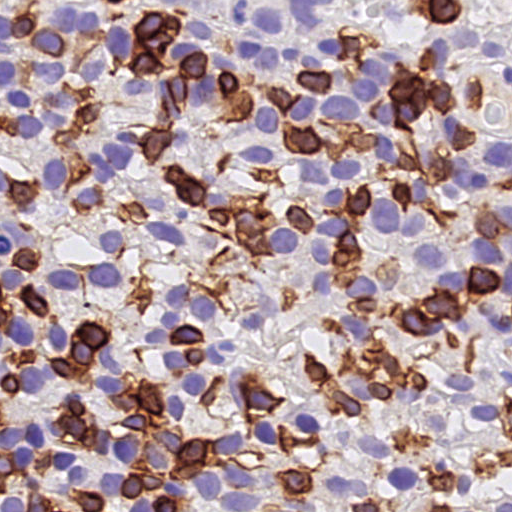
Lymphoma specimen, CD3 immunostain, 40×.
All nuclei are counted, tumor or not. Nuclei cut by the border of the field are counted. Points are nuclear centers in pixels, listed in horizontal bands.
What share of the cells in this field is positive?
33% (57 positive).
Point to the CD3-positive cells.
(21, 27) (47, 41) (144, 62) (148, 24) (156, 41) (194, 63) (351, 43) (443, 9) (168, 102) (176, 88)
(228, 81) (279, 98) (315, 80) (403, 87) (406, 110) (440, 94) (473, 89) (155, 143) (185, 185) (301, 139)
(405, 162) (462, 137) (22, 192) (218, 214) (248, 223) (299, 219) (348, 242) (358, 201) (401, 193) (2, 317)
(25, 258) (33, 299) (442, 304) (481, 279) (9, 383) (59, 366) (82, 353) (92, 333) (186, 335) (194, 355)
(313, 368) (413, 321) (72, 425) (75, 407) (102, 441) (135, 421) (149, 397) (262, 400) (346, 402) (379, 390)
(89, 500) (131, 486) (151, 481) (165, 505) (193, 452) (295, 480) (364, 507)